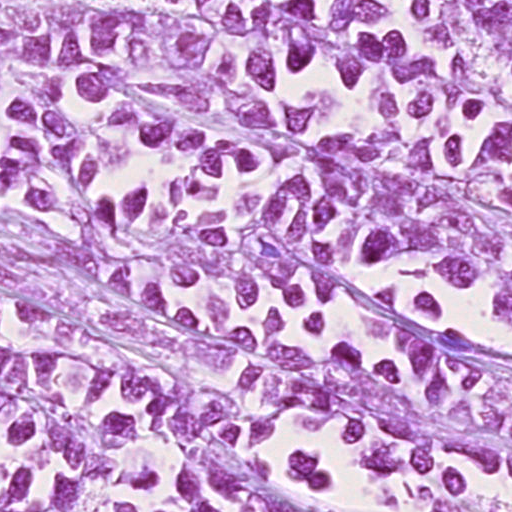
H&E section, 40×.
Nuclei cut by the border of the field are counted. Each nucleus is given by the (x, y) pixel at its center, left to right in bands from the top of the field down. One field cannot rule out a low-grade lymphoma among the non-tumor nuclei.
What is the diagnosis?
DLBCL.
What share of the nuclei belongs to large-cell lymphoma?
107 of 124 nuclei (86%) belong to lymphoma cells.
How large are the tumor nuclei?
The typical tumor nucleus covers about 1.8 times the area of a non-tumor nucleus.
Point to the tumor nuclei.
(37, 49) (70, 52) (103, 33) (132, 19) (188, 44) (233, 20) (261, 17) (299, 8) (299, 56) (340, 15)
(369, 46) (370, 11) (395, 44) (420, 9) (491, 15) (21, 111) (53, 123) (91, 86) (122, 117) (254, 115)
(261, 68) (297, 118) (349, 70) (387, 105) (412, 68) (421, 105) (471, 108) (8, 170) (23, 144) (64, 151)
(87, 172) (155, 132) (190, 140) (212, 161) (245, 161) (298, 186) (327, 164) (334, 188) (336, 144) (365, 153)
(395, 182) (420, 156) (453, 150) (495, 145) (38, 199) (106, 213) (134, 203) (213, 236) (273, 208) (322, 252)
(323, 211) (375, 245) (385, 203) (418, 237) (505, 196) (31, 312) (119, 283) (153, 298) (183, 275) (186, 318)
(216, 309) (245, 290) (293, 295) (323, 285) (385, 296) (427, 305) (456, 271) (503, 296) (5, 356) (19, 368)
(44, 367) (99, 382) (242, 338) (249, 377) (273, 322) (288, 357) (314, 323) (347, 356) (387, 370) (401, 338)
(420, 355) (20, 432) (66, 444) (116, 430) (133, 388) (185, 425) (213, 413) (230, 434) (259, 431) (314, 395)
(353, 430) (396, 426) (437, 389) (493, 419) (18, 485) (64, 493) (124, 506) (144, 480) (187, 484) (202, 506)
(223, 481) (259, 469) (307, 470) (382, 462) (421, 460) (452, 481) (475, 455)
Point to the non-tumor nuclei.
(181, 95) (194, 188) (278, 152) (73, 253) (174, 193) (179, 216) (211, 218) (268, 249) (427, 200) (488, 242)
(124, 323) (165, 343) (213, 353) (454, 339) (458, 364) (468, 382) (289, 401)